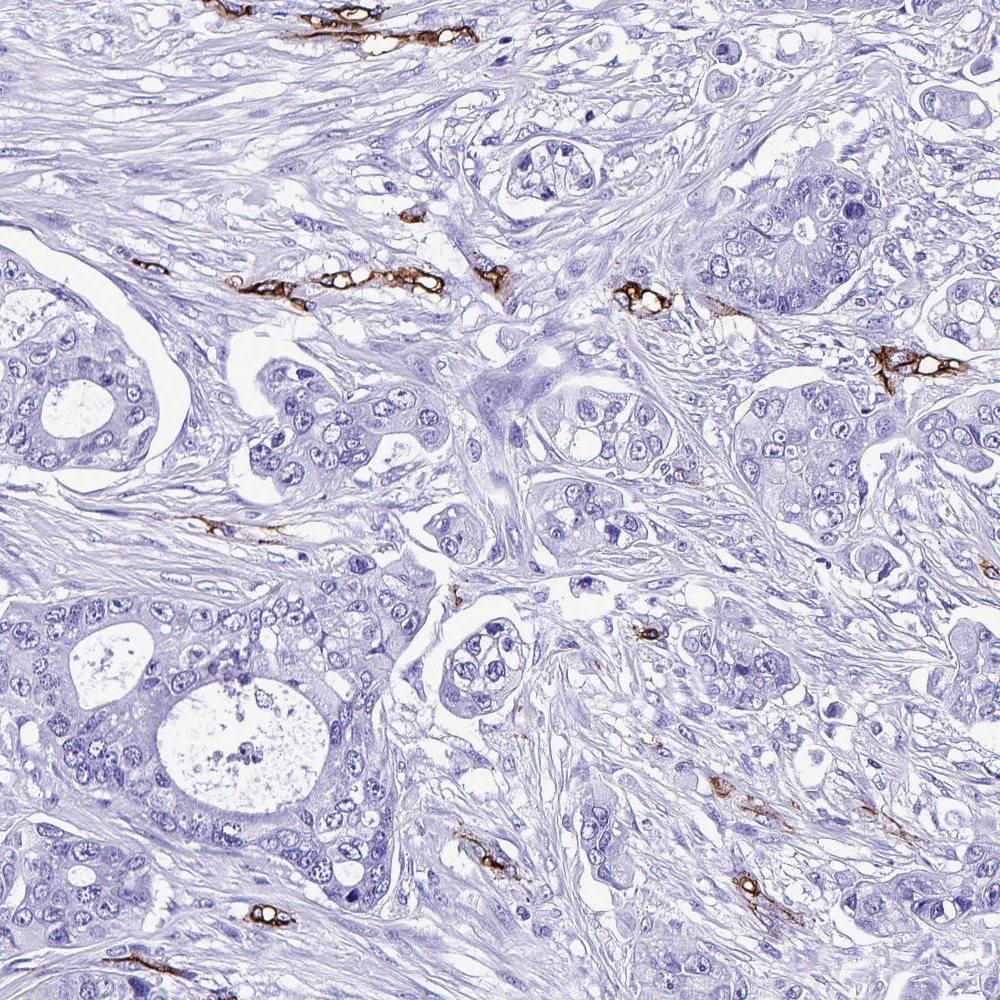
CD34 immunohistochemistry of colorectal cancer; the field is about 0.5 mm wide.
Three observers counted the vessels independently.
Vessel count, median: 18
Range across observers: 14 to 23
Microvessel density: about 70 per mm²